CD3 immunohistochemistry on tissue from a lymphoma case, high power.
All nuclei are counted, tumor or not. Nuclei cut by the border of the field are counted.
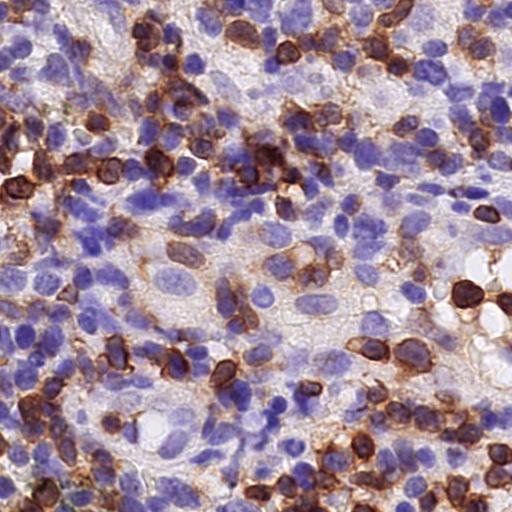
About 44% of the roughly 230 nuclei counted are positive.